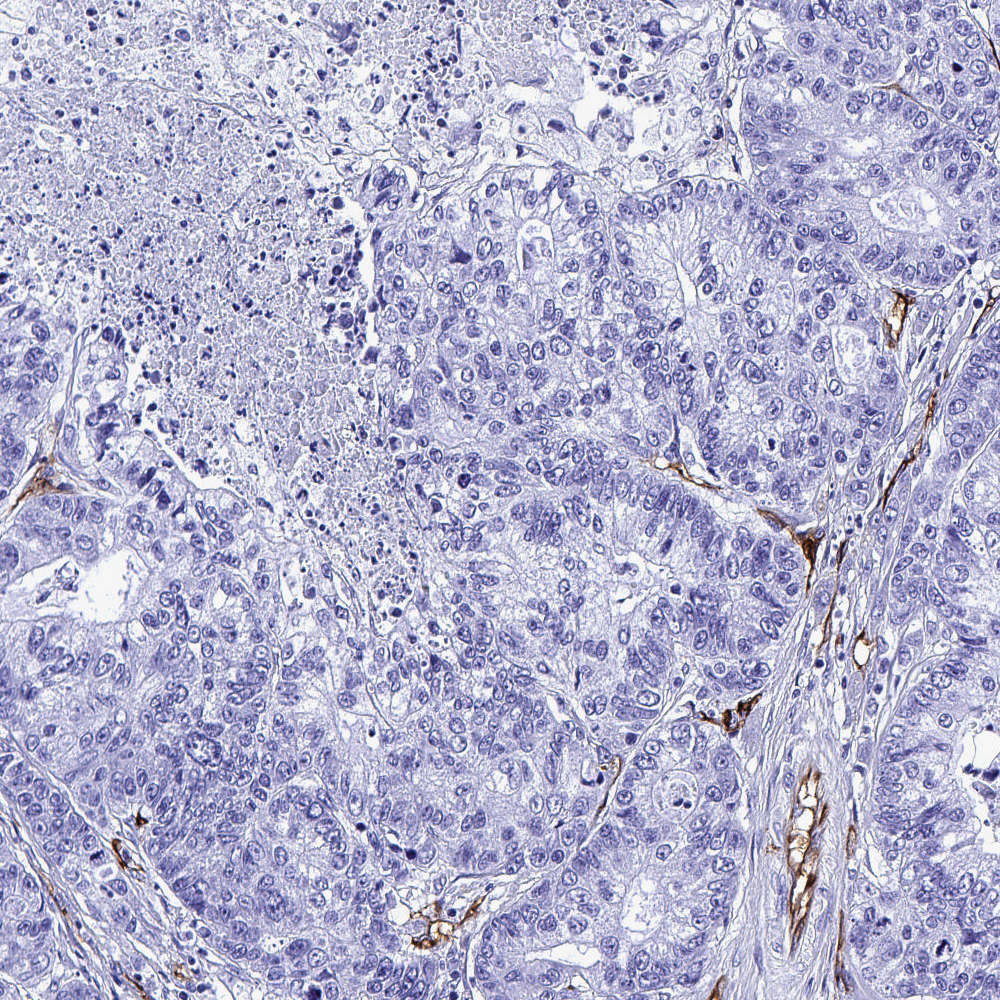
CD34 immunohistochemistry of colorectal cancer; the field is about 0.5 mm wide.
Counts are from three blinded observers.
Vessel count, median: 20
Range across observers: 17 to 21
Microvessel density: about 80 per mm²